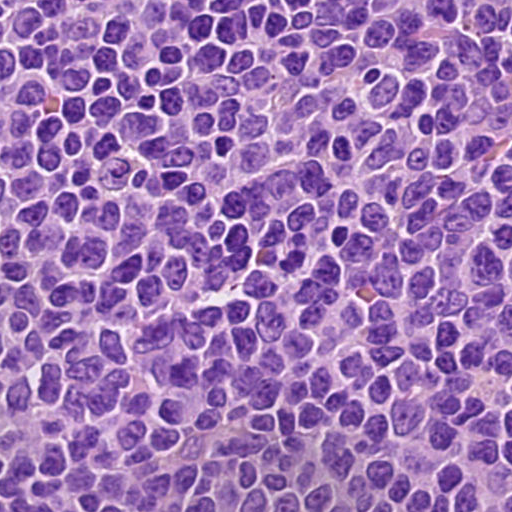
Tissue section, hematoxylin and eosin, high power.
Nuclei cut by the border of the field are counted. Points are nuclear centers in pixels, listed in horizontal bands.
The field holds 318 nuclei.
Nuclei:
(6, 63), (26, 21), (30, 56), (40, 37), (50, 6), (51, 32), (52, 59), (66, 55), (83, 29), (84, 50)
(105, 59), (115, 30), (131, 56), (153, 13), (158, 36), (170, 54), (179, 12), (197, 4), (200, 26), (209, 57)
(224, 4), (225, 30), (239, 61), (240, 23), (256, 14), (266, 54), (274, 1), (274, 23), (290, 40), (294, 61)
(296, 3), (301, 19), (323, 37), (329, 13), (341, 55), (356, 17), (365, 60), (379, 33), (382, 5), (402, 43)
(406, 21), (417, 56), (441, 8), (467, 6), (469, 51), (486, 17), (489, 48), (504, 17), (19, 122), (30, 92)
(51, 103), (73, 108), (75, 78), (101, 85), (104, 109), (124, 86), (136, 124), (146, 101), (152, 76), (170, 100)
(171, 73), (199, 95), (202, 123), (226, 84), (226, 113), (253, 127), (256, 77), (305, 106), (309, 80), (325, 64)
(343, 109), (372, 75), (383, 91), (400, 111), (412, 92), (425, 123), (439, 91), (444, 120), (447, 71), (458, 98)
(475, 114), (487, 74), (499, 92), (500, 116), (507, 64), (0, 187), (4, 153), (22, 152), (27, 185), (48, 128)
(48, 158), (56, 183), (71, 143), (81, 177), (105, 146), (114, 173), (139, 178), (153, 186), (154, 147), (172, 178)
(177, 130), (177, 156), (204, 149), (215, 171), (223, 145), (253, 190), (254, 157), (281, 183), (283, 146), (310, 175)
(316, 143), (323, 187), (340, 147), (340, 168), (364, 131), (385, 155), (387, 136), (416, 159), (419, 189), (442, 154)
(449, 188), (477, 146), (479, 170), (496, 150), (502, 177), (9, 243), (33, 241), (34, 214), (65, 205), (71, 250)
(88, 192), (88, 213), (92, 253), (108, 216), (129, 237), (171, 216), (178, 236), (195, 192), (198, 248), (204, 215)
(215, 253), (216, 228), (232, 204), (235, 236), (258, 210), (272, 232), (298, 239), (300, 217), (321, 224), (339, 235)
(346, 203), (357, 248), (373, 216), (390, 192), (409, 250), (421, 215), (430, 238), (451, 238), (458, 223), (477, 205)
(503, 236), (504, 206), (4, 292), (15, 270), (26, 299), (48, 282), (53, 319), (63, 294), (88, 290), (109, 294)
(125, 313), (126, 269), (149, 288), (154, 260), (175, 272), (209, 315), (216, 275), (237, 311), (239, 258), (259, 285)
(265, 310), (266, 256), (292, 260), (307, 291), (312, 315), (326, 270), (328, 295), (352, 314), (357, 276), (365, 294)
(380, 311), (386, 275), (421, 318), (422, 282), (448, 261), (448, 302), (472, 315), (485, 266), (490, 295), (508, 314)
(12, 359), (17, 321), (34, 344), (49, 381), (55, 342), (68, 334), (72, 354), (86, 368), (111, 346), (117, 378)
(142, 345), (159, 369), (162, 333), (184, 372), (189, 332), (217, 371), (219, 344), (243, 339), (246, 379), (271, 329)
(272, 361), (296, 343), (301, 368), (319, 382), (325, 346), (350, 365), (363, 377), (382, 333), (385, 353), (406, 373)
(420, 351), (428, 377), (445, 362), (446, 333), (458, 382), (471, 353), (503, 361), (7, 439), (19, 394), (50, 428)
(75, 402), (88, 435), (102, 398), (130, 433), (138, 403), (164, 438), (171, 410), (207, 419), (216, 397), (237, 412)
(247, 444), (262, 422), (265, 394), (284, 421), (293, 443), (295, 392), (309, 416), (331, 444), (336, 400), (351, 414)
(361, 446), (375, 427), (379, 389), (405, 415), (437, 399), (442, 434), (449, 404), (469, 410), (486, 424), (508, 422)
(7, 488), (20, 506), (22, 467), (43, 507), (46, 487), (52, 461), (77, 450), (79, 479), (88, 502), (106, 458)
(110, 485), (110, 509), (131, 493), (140, 454), (145, 469), (146, 504), (156, 485), (173, 508), (185, 477), (191, 448)
(192, 509), (202, 487), (206, 505), (211, 468), (228, 494), (247, 473), (253, 502), (271, 451), (274, 482), (284, 462)
(287, 503), (305, 475), (317, 498), (339, 508), (343, 464), (356, 485), (365, 502), (379, 473), (383, 507), (398, 488)
(416, 462), (420, 499), (440, 504), (449, 477), (465, 498), (484, 451), (497, 478), (507, 451)